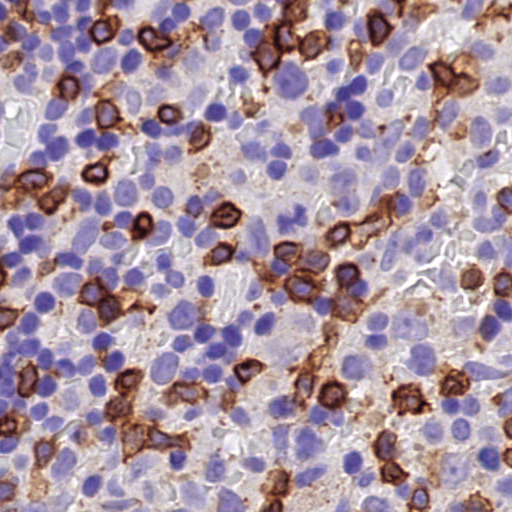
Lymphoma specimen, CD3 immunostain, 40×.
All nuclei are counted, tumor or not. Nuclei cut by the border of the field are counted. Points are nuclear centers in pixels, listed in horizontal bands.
CD3-positive cells: 67 (25% of all counted)
Positive:
(3, 12), (12, 60), (15, 31), (28, 15), (100, 30), (154, 39), (266, 55), (284, 36), (296, 8), (313, 43)
(355, 52), (379, 28), (424, 10), (68, 87), (105, 113), (168, 114), (249, 107), (439, 93), (442, 72), (462, 85)
(465, 65), (33, 179), (95, 172), (198, 138), (55, 198), (141, 224), (221, 253), (224, 215), (285, 251), (337, 232)
(367, 229), (505, 199), (1, 276), (7, 316), (92, 291), (109, 307), (128, 299), (301, 288), (317, 259), (344, 306)
(346, 274), (471, 278), (502, 283), (27, 379), (127, 380), (247, 370), (318, 357), (7, 425), (118, 407), (132, 441)
(167, 439), (186, 391), (304, 385), (332, 395), (386, 444), (406, 398), (455, 384), (508, 426), (6, 490), (36, 485)
(43, 452), (274, 506), (280, 483), (394, 472), (420, 499), (478, 504), (508, 457)